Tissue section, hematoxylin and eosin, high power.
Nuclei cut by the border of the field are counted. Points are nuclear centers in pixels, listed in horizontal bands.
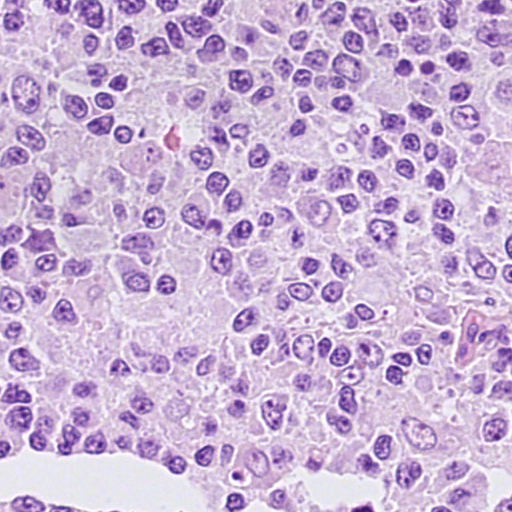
The field holds 175 nuclei.
Nuclei:
(13, 20) (57, 5) (89, 12) (90, 43) (124, 37) (130, 5) (154, 46) (166, 4) (173, 33) (196, 25)
(211, 47) (212, 7) (238, 54) (249, 35) (268, 26) (297, 40) (301, 12) (315, 59) (317, 3) (334, 14)
(352, 41) (363, 20) (388, 50) (398, 22) (418, 15) (418, 42) (446, 13) (458, 61) (488, 35) (491, 6)
(25, 94) (75, 105) (96, 73) (101, 125) (104, 100) (118, 82) (194, 98) (220, 108) (240, 79) (261, 94)
(282, 67) (297, 127) (302, 77) (305, 104) (328, 82) (342, 102) (346, 66) (390, 119) (404, 67) (419, 110)
(426, 67) (460, 92) (464, 116) (15, 156) (30, 136) (40, 185) (123, 133) (155, 182) (172, 138) (201, 157)
(216, 182) (217, 134) (239, 130) (258, 155) (280, 173) (308, 173) (338, 178) (366, 179) (378, 148) (405, 168)
(410, 141) (430, 150) (435, 180) (448, 156) (11, 234) (42, 239) (44, 211) (71, 220) (82, 197) (137, 241)
(154, 217) (193, 215) (215, 224) (232, 200) (242, 229) (265, 218) (296, 236) (318, 212) (347, 202) (382, 231)
(386, 205) (411, 216) (443, 208) (443, 233) (508, 247) (9, 258) (10, 299) (35, 293) (46, 261) (62, 310)
(78, 266) (136, 280) (166, 283) (221, 260) (244, 318) (300, 290) (309, 265) (332, 290) (339, 265) (363, 311)
(365, 256) (423, 293) (450, 265) (480, 263) (507, 272) (13, 329) (23, 360) (119, 367) (159, 363) (187, 353)
(205, 364) (259, 343) (302, 346) (303, 381) (323, 347) (339, 355) (351, 374) (368, 352) (394, 374) (402, 358)
(411, 337) (423, 353) (471, 332) (477, 382) (493, 337) (502, 359) (15, 394) (18, 418) (40, 433) (68, 438)
(80, 416) (84, 388) (95, 443) (123, 441) (128, 417) (141, 404) (176, 409) (210, 425) (236, 407) (272, 412)
(338, 421) (348, 400) (382, 446) (418, 433) (495, 429) (502, 389) (3, 448) (27, 504) (61, 508) (148, 448)
(177, 464) (204, 455) (225, 454) (234, 501) (255, 461) (276, 498) (282, 458) (313, 463) (363, 508) (366, 462)
(408, 473) (440, 508) (456, 469) (457, 495) (503, 505)